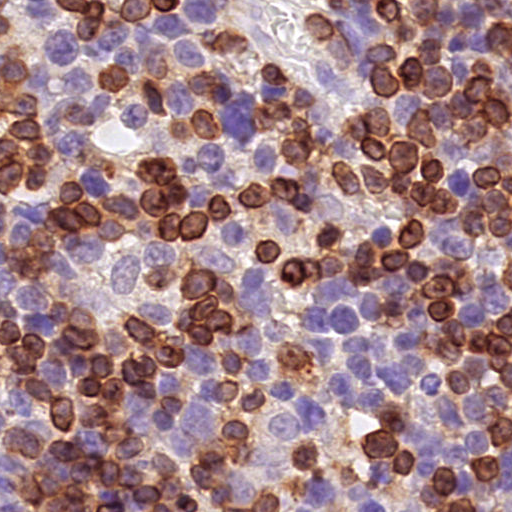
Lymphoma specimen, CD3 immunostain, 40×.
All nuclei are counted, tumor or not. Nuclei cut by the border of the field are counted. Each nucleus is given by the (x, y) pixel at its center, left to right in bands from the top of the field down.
Positive:
(2, 23), (72, 3), (86, 26), (95, 8), (135, 8), (165, 4), (229, 43), (319, 26), (381, 54), (388, 8)
(404, 32), (423, 8), (428, 51), (500, 36), (14, 71), (26, 104), (78, 113), (99, 103), (113, 77), (134, 116)
(153, 98), (156, 65), (200, 83), (205, 122), (220, 92), (273, 73), (277, 109), (303, 98), (324, 72), (355, 126)
(365, 67), (377, 121), (383, 82), (410, 71), (420, 127), (436, 81), (440, 115), (459, 103), (476, 88), (481, 66)
(494, 112), (7, 148), (9, 176), (26, 128), (35, 176), (37, 152), (109, 170), (157, 171), (180, 129), (285, 188)
(295, 150), (345, 176), (373, 148), (373, 178), (400, 182), (402, 156), (432, 170), (473, 129), (486, 177), (505, 161)
(507, 183), (40, 242), (64, 217), (69, 192), (88, 213), (110, 230), (120, 205), (142, 227), (154, 201), (169, 225)
(178, 194), (194, 225), (219, 208), (254, 195), (268, 250), (302, 201), (327, 237), (365, 255), (411, 233), (422, 192)
(443, 201), (473, 222), (493, 200), (500, 225), (25, 262), (57, 310), (159, 278), (197, 284), (202, 307), (218, 319)
(224, 290), (293, 272), (313, 269), (329, 265), (361, 274), (395, 259), (416, 272), (438, 286), (440, 309), (446, 266)
(508, 275), (8, 332), (22, 359), (33, 343), (78, 338), (78, 366), (81, 320), (102, 365), (116, 343), (129, 373)
(139, 329), (143, 364), (171, 355), (183, 320), (199, 333), (232, 361), (290, 355), (448, 350), (454, 331), (458, 382)
(474, 367), (477, 342), (496, 343), (497, 362), (505, 324), (507, 376), (21, 441), (37, 388), (61, 412), (89, 386)
(93, 414), (114, 389), (128, 447), (146, 390), (171, 404), (224, 390), (235, 428), (253, 400), (379, 445), (390, 420)
(496, 396), (499, 430), (45, 483), (63, 506), (64, 450), (75, 494), (85, 466), (110, 473), (110, 507), (130, 475)
(146, 494), (159, 508), (163, 464), (170, 487), (185, 503), (201, 476), (214, 461), (220, 494), (267, 504), (305, 456)
(403, 462), (430, 496), (445, 479), (461, 505), (484, 467)
CD3-positive cells: 165 (65% of all counted)